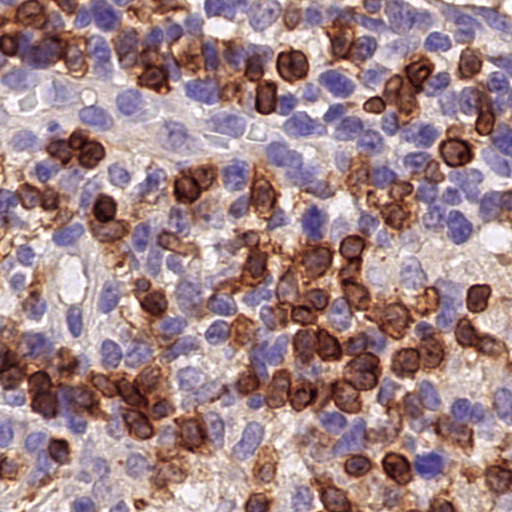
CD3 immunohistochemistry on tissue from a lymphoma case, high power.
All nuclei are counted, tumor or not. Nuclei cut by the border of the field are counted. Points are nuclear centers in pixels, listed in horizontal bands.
42% of the counted nuclei are positive (94 positive).
Positive:
(2, 20); (6, 44); (31, 14); (43, 53); (54, 23); (67, 5); (74, 57); (124, 41); (129, 60); (149, 55)
(190, 58); (209, 56); (291, 16); (340, 37); (469, 62); (153, 78); (232, 91); (254, 68); (266, 96); (292, 65)
(374, 104); (393, 84); (407, 106); (417, 70); (485, 122); (60, 151); (77, 137); (91, 154); (192, 184); (321, 189)
(357, 182); (399, 189); (433, 172); (455, 150); (27, 195); (51, 198); (62, 216); (103, 208); (109, 230); (175, 242)
(250, 236); (262, 195); (351, 246); (372, 199); (393, 214); (141, 283); (154, 302); (228, 285); (254, 267); (287, 288)
(304, 315); (316, 260); (317, 298); (350, 271); (356, 295); (395, 319); (427, 301); (478, 297); (12, 369); (37, 380)
(65, 361); (147, 378); (241, 331); (304, 344); (328, 345); (356, 342); (361, 370); (406, 361); (431, 353); (465, 332)
(489, 345); (45, 403); (81, 396); (102, 384); (128, 392); (138, 424); (160, 410); (191, 433); (246, 384); (278, 390)
(303, 397); (346, 397); (412, 405); (454, 431); (8, 468); (58, 448); (168, 474); (257, 502); (267, 471); (336, 499)
(358, 465); (396, 468); (441, 505); (498, 478)